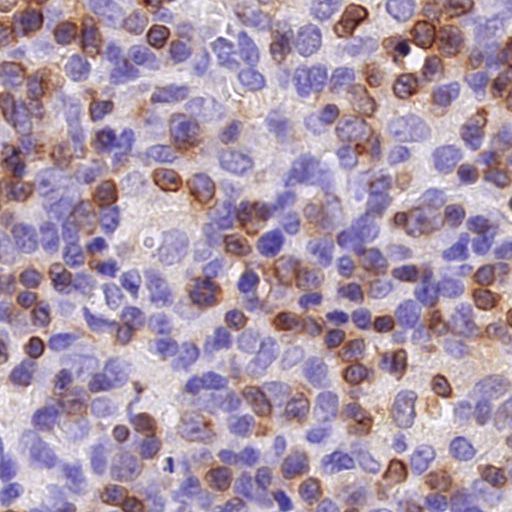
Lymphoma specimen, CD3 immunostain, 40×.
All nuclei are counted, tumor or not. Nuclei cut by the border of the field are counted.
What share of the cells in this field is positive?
About 43%, of roughly 200 counted.